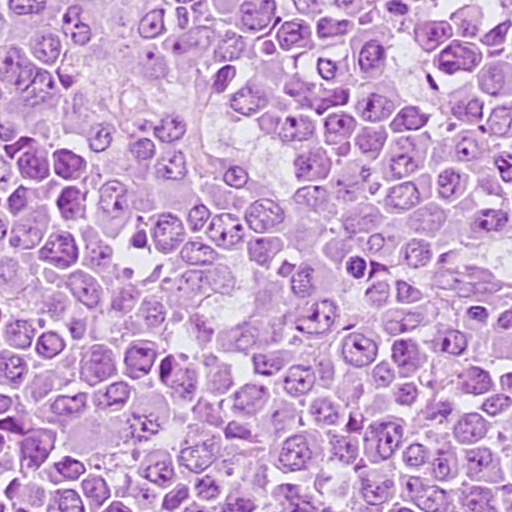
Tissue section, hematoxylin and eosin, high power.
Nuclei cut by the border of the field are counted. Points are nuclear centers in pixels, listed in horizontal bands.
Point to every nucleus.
(26, 6) (46, 48) (74, 24) (151, 24) (180, 46) (181, 16) (228, 46) (256, 14) (289, 33) (307, 6)
(332, 27) (370, 55) (395, 7) (432, 34) (458, 56) (467, 20) (496, 33) (17, 68) (37, 88) (64, 77)
(224, 77) (249, 100) (325, 67) (333, 100) (336, 122) (374, 107) (413, 117) (474, 109) (491, 77) (499, 120)
(4, 169) (6, 132) (16, 146) (33, 165) (65, 162) (100, 136) (143, 148) (170, 128) (171, 165) (235, 176)
(296, 128) (307, 165) (370, 138) (401, 165) (447, 182) (467, 149) (504, 166) (1, 229) (17, 198) (24, 236)
(59, 248) (69, 201) (98, 252) (111, 195) (139, 238) (168, 231) (197, 253) (198, 215) (224, 229) (263, 214)
(263, 248) (310, 195) (358, 224) (374, 242) (402, 195) (417, 253) (426, 219) (489, 220) (82, 288) (126, 299)
(152, 313) (191, 281) (221, 280) (285, 268) (303, 281) (317, 317) (355, 266) (376, 268) (377, 291) (406, 292)
(446, 280) (477, 288) (478, 313) (504, 319) (13, 368) (20, 332) (50, 344) (76, 328) (101, 363) (140, 358)
(166, 366) (184, 382) (201, 327) (209, 359) (221, 380) (247, 339) (267, 364) (299, 379) (358, 349) (382, 373)
(391, 327) (405, 352) (410, 320) (453, 342) (474, 380) (505, 380) (5, 402) (9, 424) (37, 446) (69, 403)
(116, 392) (141, 426) (236, 430) (249, 398) (323, 410) (342, 447) (353, 422) (387, 438) (405, 392) (439, 409)
(469, 428) (496, 403) (12, 488) (69, 467) (70, 501) (95, 488) (117, 507) (159, 471) (174, 497) (198, 455)
(207, 487) (240, 505) (295, 453) (296, 498) (374, 490) (404, 509) (413, 454) (425, 495) (440, 468) (478, 459)
(478, 498)
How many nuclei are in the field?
The field holds 141 nuclei.